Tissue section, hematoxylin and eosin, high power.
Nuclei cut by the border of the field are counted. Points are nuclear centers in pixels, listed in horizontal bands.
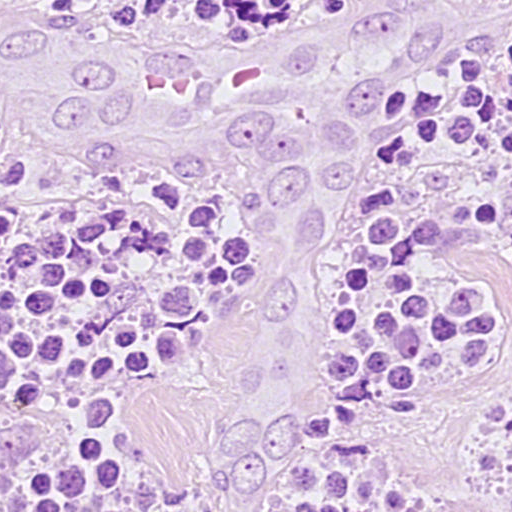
Nuclei:
(22, 43) (61, 4) (61, 21) (124, 15) (152, 5) (168, 62) (206, 8) (238, 33) (244, 9) (276, 2)
(277, 15) (301, 58) (333, 5) (375, 25) (424, 41) (450, 56) (479, 44) (71, 112) (93, 74) (114, 106)
(154, 81) (180, 84) (245, 75) (364, 97) (394, 101) (425, 103) (469, 68) (471, 96) (487, 109) (14, 173)
(100, 152) (111, 182) (188, 165) (249, 128) (280, 148) (287, 185) (338, 174) (389, 149) (404, 157) (426, 129)
(436, 180) (461, 128) (481, 139) (507, 141) (3, 225) (24, 254) (55, 245) (67, 215) (80, 253) (89, 231)
(114, 216) (148, 242) (166, 193) (193, 247) (201, 216) (234, 249) (251, 200) (311, 225) (359, 253) (375, 200)
(383, 229) (400, 251) (425, 232) (460, 213) (485, 212) (6, 299) (39, 302) (52, 273) (73, 287) (100, 287)
(121, 297) (147, 319) (176, 301) (217, 274) (242, 273) (280, 299) (356, 278) (377, 262) (401, 281) (414, 306)
(461, 300) (5, 322) (5, 368) (20, 344) (50, 346) (75, 366) (86, 333) (101, 366) (124, 337) (135, 361)
(165, 348) (342, 366) (344, 320) (362, 340) (378, 361) (385, 322) (400, 377) (407, 342) (430, 360) (442, 327)
(473, 351) (479, 324) (15, 445) (27, 392) (72, 401) (97, 412) (239, 437) (280, 436) (318, 427) (344, 413)
(354, 391) (401, 405) (495, 412) (4, 483) (16, 499) (41, 483) (47, 505) (70, 481) (89, 448) (107, 472)
(145, 495) (173, 497) (220, 480) (248, 473) (302, 479) (305, 507) (328, 508) (335, 484) (349, 449) (365, 489)
(394, 499) (487, 462)
The field holds 132 nuclei.